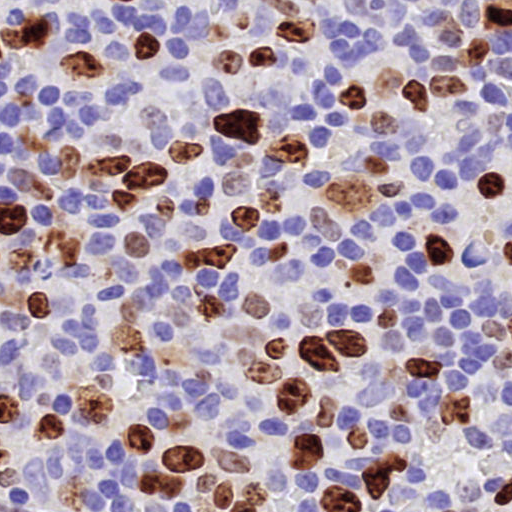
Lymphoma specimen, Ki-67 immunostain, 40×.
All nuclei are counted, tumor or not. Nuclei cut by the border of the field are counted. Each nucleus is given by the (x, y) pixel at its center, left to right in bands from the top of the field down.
34% of the counted nuclei are positive (97 of 285).
Positive:
(12, 38), (35, 30), (145, 45), (219, 33), (227, 61), (242, 20), (262, 56), (283, 6), (295, 29), (443, 63)
(449, 39), (473, 52), (498, 16), (81, 64), (151, 116), (239, 124), (352, 97), (384, 123), (388, 83), (415, 95)
(446, 85), (20, 177), (30, 139), (41, 189), (69, 161), (99, 186), (108, 165), (112, 139), (145, 175), (184, 150)
(236, 182), (242, 159), (287, 149), (375, 165), (391, 188), (491, 183), (11, 218), (69, 251), (124, 199), (136, 244)
(165, 207), (202, 206), (217, 254), (245, 216), (269, 200), (277, 250), (325, 224), (350, 193), (437, 249), (507, 252)
(13, 319), (20, 258), (37, 304), (129, 311), (188, 259), (209, 307), (255, 304), (309, 314), (341, 263), (360, 273)
(386, 318), (127, 339), (262, 371), (277, 348), (316, 352), (347, 341), (423, 367), (493, 329), (503, 358), (509, 325)
(7, 408), (43, 398), (48, 426), (93, 404), (139, 438), (180, 422), (292, 394), (309, 442), (326, 410), (357, 437)
(400, 413), (433, 430), (454, 407), (4, 456), (7, 476), (71, 492), (161, 483), (183, 458), (205, 482), (224, 495)
(230, 460), (242, 507), (254, 492), (302, 460), (339, 500), (381, 474), (504, 494)
Negative:
(15, 16), (52, 20), (77, 35), (78, 19), (97, 13), (106, 25), (117, 49), (123, 13), (142, 21), (150, 4)
(158, 24), (176, 47), (180, 18), (197, 26), (227, 4), (260, 22), (327, 28), (338, 46), (349, 29), (349, 59)
(355, 6), (365, 47), (372, 34), (377, 4), (395, 12), (404, 37), (417, 52), (431, 15), (469, 12), (501, 42)
(2, 88), (4, 69), (10, 114), (26, 84), (48, 94), (57, 115), (76, 97), (87, 115), (118, 95), (135, 86)
(174, 72), (214, 93), (272, 99), (277, 122), (298, 66), (303, 111), (321, 94), (331, 75), (333, 118), (464, 106)
(477, 73), (494, 94), (502, 66), (508, 121), (5, 142), (20, 152), (48, 163), (52, 134), (73, 128), (161, 135)
(203, 187), (220, 150), (268, 168), (316, 178), (319, 136), (356, 160), (385, 149), (414, 143), (421, 167), (446, 179)
(469, 140), (470, 167), (486, 151), (6, 193), (27, 235), (42, 214), (71, 199), (96, 200), (99, 243), (102, 219)
(152, 223), (188, 206), (192, 230), (229, 230), (258, 255), (269, 230), (294, 224), (311, 239), (350, 249), (361, 229)
(383, 215), (402, 207), (402, 241), (423, 199), (444, 213), (475, 253), (509, 228), (23, 276), (43, 267), (61, 306)
(75, 271), (88, 317), (110, 293), (123, 268), (142, 299), (156, 283), (172, 269), (181, 293), (207, 277), (229, 287)
(286, 271), (322, 256), (322, 295), (336, 312), (360, 313), (387, 296), (405, 279), (408, 305), (416, 261), (431, 310)
(446, 284), (450, 301), (458, 317), (483, 287), (483, 306), (505, 303), (8, 351), (30, 383), (50, 362), (65, 346)
(70, 325), (87, 339), (102, 361), (146, 366), (163, 330), (169, 377), (207, 356), (279, 320), (371, 369), (390, 340)
(411, 322), (443, 335), (446, 357), (455, 379), (468, 365), (471, 336), (479, 350), (21, 421), (62, 403), (156, 418)
(173, 401), (194, 387), (208, 405), (227, 388), (239, 439), (273, 426), (347, 417), (375, 392), (376, 427), (400, 432)
(415, 388), (428, 405), (478, 436), (486, 391), (503, 424), (507, 394), (508, 446), (18, 495), (36, 474), (54, 465)
(75, 453), (92, 500), (94, 458), (109, 488), (115, 452), (121, 505), (129, 472), (181, 507), (274, 479), (307, 481)
(307, 504), (342, 477), (358, 462), (400, 493), (415, 473), (438, 499), (468, 490), (492, 483)